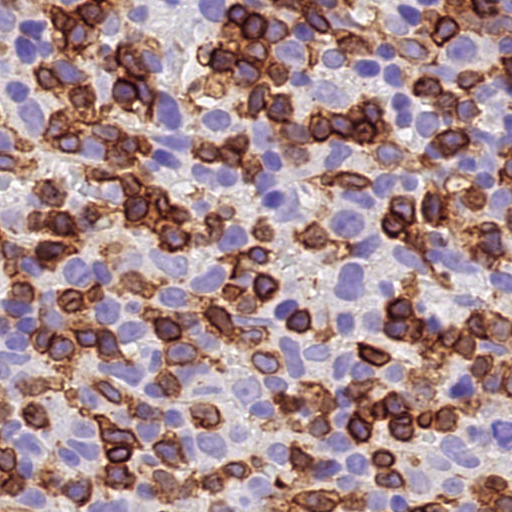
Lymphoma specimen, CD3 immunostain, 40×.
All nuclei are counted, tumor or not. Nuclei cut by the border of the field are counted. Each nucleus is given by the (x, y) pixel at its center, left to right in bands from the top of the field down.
Positive:
(79, 34), (88, 10), (129, 63), (150, 61), (223, 59), (236, 13), (253, 26), (256, 50), (275, 30), (303, 32)
(316, 18), (327, 2), (443, 30), (483, 7), (47, 78), (56, 126), (82, 96), (123, 92), (143, 91), (244, 73)
(255, 100), (277, 73), (280, 107), (341, 124), (355, 113), (372, 111), (427, 87), (466, 110), (468, 78), (508, 64)
(6, 161), (48, 190), (69, 142), (105, 132), (129, 144), (129, 184), (207, 151), (230, 155), (239, 142), (250, 169)
(297, 133), (320, 128), (353, 179), (363, 131), (451, 141), (508, 167), (11, 249), (49, 249), (62, 222), (135, 208)
(162, 204), (172, 236), (225, 211), (258, 254), (263, 233), (314, 235), (392, 224), (403, 207), (433, 204), (491, 240)
(23, 290), (70, 299), (220, 319), (232, 291), (246, 303), (264, 284), (299, 319), (401, 307), (42, 338), (60, 347)
(85, 336), (107, 342), (167, 329), (169, 383), (372, 353), (395, 329), (449, 335), (464, 344), (475, 324), (478, 366)
(491, 381), (508, 381), (35, 415), (108, 391), (119, 436), (143, 411), (204, 413), (318, 426), (327, 402), (359, 388)
(359, 428), (378, 411), (395, 403), (401, 427), (424, 418), (445, 419), (6, 458), (13, 484), (77, 490), (118, 453)
(118, 476), (164, 480), (167, 452), (212, 483), (235, 469), (300, 457), (318, 500), (382, 458), (389, 478), (434, 507)
(495, 482), (504, 503)
45% of the counted nuclei are positive (112 positive).